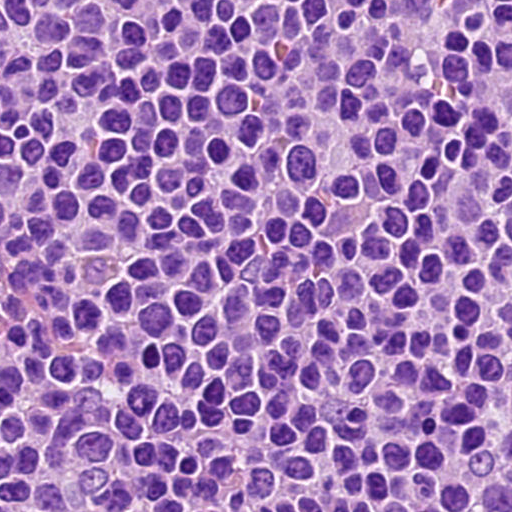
Tissue section, hematoxylin and eosin, high power.
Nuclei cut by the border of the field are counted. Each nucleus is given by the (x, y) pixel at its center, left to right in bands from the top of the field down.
The field holds 283 nuclei.
Nuclei:
(3, 22) (16, 10) (38, 1) (49, 61) (51, 28) (65, 3) (81, 51) (89, 18) (124, 2) (129, 57)
(132, 33) (166, 49) (171, 18) (189, 37) (202, 8) (217, 39) (224, 9) (239, 28) (265, 17) (280, 49)
(290, 22) (291, 59) (312, 9) (321, 35) (345, 18) (354, 1) (374, 51) (377, 7) (397, 55) (456, 40)
(473, 21) (482, 53) (503, 12) (503, 54) (6, 93) (9, 117) (17, 65) (27, 91) (43, 122) (47, 90)
(66, 103) (88, 82) (108, 91) (117, 120) (129, 89) (147, 112) (149, 80) (171, 108) (178, 74) (197, 107)
(203, 74) (231, 99) (238, 69) (254, 103) (257, 87) (264, 66) (296, 125) (325, 97) (328, 70) (349, 105)
(360, 72) (369, 91) (376, 111) (413, 121) (423, 97) (436, 85) (445, 113) (449, 91) (454, 67) (465, 86)
(485, 119) (5, 144) (12, 175) (20, 131) (32, 151) (51, 179) (62, 152) (89, 134) (90, 179) (111, 150)
(120, 178) (142, 140) (142, 166) (165, 142) (169, 178) (193, 146) (195, 185) (196, 165) (218, 150) (244, 177)
(249, 130) (269, 159) (301, 163) (346, 186) (361, 145) (370, 185) (385, 140) (386, 176) (429, 167) (434, 137)
(442, 180) (453, 149) (468, 158) (474, 137) (480, 179) (496, 155) (504, 138) (504, 190) (1, 214) (15, 221)
(19, 244) (37, 202) (40, 229) (53, 251) (66, 205) (94, 241) (101, 206) (127, 224) (141, 193) (159, 218)
(161, 238) (189, 226) (201, 208) (206, 244) (214, 221) (237, 201) (238, 223) (240, 250) (275, 229) (288, 203)
(300, 234) (314, 210) (322, 253) (348, 248) (369, 229) (375, 247) (395, 221) (410, 251) (417, 196) (423, 227)
(442, 216) (458, 249) (469, 209) (487, 231) (509, 227) (14, 308) (16, 282) (23, 267) (41, 272) (49, 295)
(69, 276) (85, 315) (96, 271) (119, 295) (143, 269) (150, 292) (154, 318) (172, 263) (187, 303) (200, 276)
(224, 269) (236, 305) (251, 270) (269, 273) (274, 297) (279, 258) (295, 314) (307, 296) (324, 293) (351, 285)
(355, 318) (385, 279) (396, 319) (405, 296) (430, 268) (440, 303) (466, 310) (473, 281) (500, 260) (506, 313)
(11, 378) (16, 334) (35, 369) (37, 338) (62, 328) (63, 368) (90, 370) (111, 341) (122, 373) (150, 356)
(173, 356) (193, 375) (204, 330) (218, 355) (240, 373) (267, 327) (267, 379) (282, 365) (291, 345) (310, 375)
(322, 353) (327, 330) (357, 344) (360, 375) (379, 336) (394, 343) (405, 373) (419, 342) (434, 380) (440, 344)
(460, 332) (464, 360) (488, 340) (490, 367) (5, 396) (11, 428) (40, 422) (54, 398) (67, 428) (86, 399)
(94, 447) (101, 414) (127, 424) (142, 398) (164, 417) (187, 419) (204, 447) (208, 413) (214, 392) (241, 425)
(246, 403) (279, 404) (282, 433) (303, 417) (315, 440) (333, 409) (350, 431) (356, 414) (388, 402) (390, 424)
(416, 415) (428, 425) (457, 414) (473, 437) (475, 394) (507, 445) (4, 463) (14, 490) (28, 459) (46, 496)
(52, 456) (92, 480) (114, 499) (123, 455) (144, 453) (156, 489) (166, 455) (167, 506) (181, 485) (188, 464)
(206, 487) (220, 466) (236, 499) (254, 454) (261, 482) (283, 506) (299, 467) (308, 504) (328, 482) (341, 506)
(343, 459) (353, 483) (361, 507) (369, 453) (375, 484) (393, 507) (395, 455) (397, 487) (424, 484) (428, 456)
(454, 497) (481, 462) (497, 497)